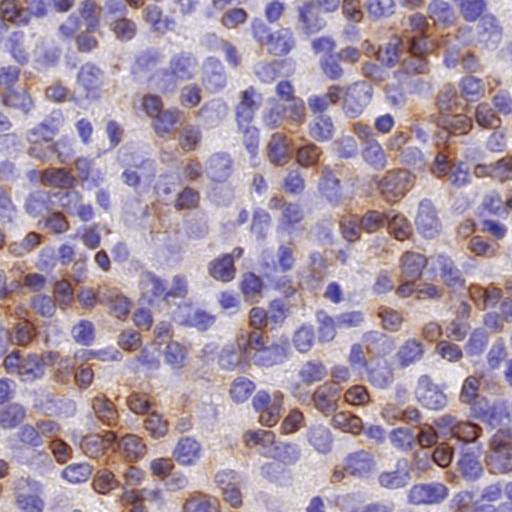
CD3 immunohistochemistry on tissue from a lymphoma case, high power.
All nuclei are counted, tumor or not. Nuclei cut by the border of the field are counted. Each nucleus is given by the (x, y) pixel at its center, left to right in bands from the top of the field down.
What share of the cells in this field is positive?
43%: 89 of 209.
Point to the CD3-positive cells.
(15, 11); (62, 4); (85, 42); (89, 14); (123, 28); (134, 2); (233, 17); (349, 54); (351, 10); (416, 20)
(422, 45); (471, 63); (57, 92); (152, 104); (166, 122); (191, 94); (294, 110); (414, 65); (445, 97); (452, 123)
(493, 109); (57, 178); (189, 137); (193, 170); (279, 148); (308, 155); (396, 184); (440, 164); (496, 170); (2, 238)
(26, 244); (55, 222); (188, 198); (350, 226); (372, 220); (399, 227); (465, 229); (482, 246); (33, 281); (63, 291)
(87, 298); (103, 259); (114, 301); (222, 267); (250, 283); (258, 317); (389, 318); (406, 288); (411, 265); (429, 291)
(463, 310); (477, 295); (493, 294); (12, 361); (23, 333); (50, 357); (84, 376); (130, 338); (164, 332); (259, 339)
(339, 372); (431, 332); (449, 351); (458, 330); (96, 444); (104, 409); (132, 447); (139, 402); (156, 425); (257, 437)
(273, 410); (292, 422); (326, 397); (347, 422); (357, 395); (426, 435); (443, 425); (466, 431); (469, 390); (3, 468)
(60, 450); (103, 481); (133, 500); (134, 476); (161, 467); (201, 502); (231, 496); (443, 454); (499, 459)
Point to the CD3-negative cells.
(17, 47); (38, 7); (70, 25); (114, 8); (150, 13); (260, 29); (273, 10); (281, 41); (323, 43); (328, 4)
(379, 8); (391, 50); (441, 11); (451, 56); (470, 8); (488, 31); (4, 122); (9, 75); (18, 99); (47, 127)
(90, 76); (164, 80); (183, 64); (212, 112); (213, 75); (243, 115); (252, 96); (264, 72); (273, 113); (284, 66)
(284, 88); (317, 103); (321, 127); (330, 66); (356, 98); (384, 122); (395, 95); (471, 88); (82, 167); (83, 128)
(113, 134); (129, 176); (166, 188); (220, 166); (251, 140); (259, 184); (293, 181); (329, 185); (345, 147); (373, 154)
(413, 158); (460, 174); (496, 141); (36, 203); (66, 253); (85, 212); (92, 239); (103, 198); (120, 251); (242, 216)
(260, 223); (292, 214); (426, 219); (493, 227); (495, 204); (2, 282); (42, 305); (142, 318); (178, 286); (202, 319)
(229, 299); (277, 310); (285, 257); (332, 291); (348, 318); (383, 283); (448, 271); (506, 309); (3, 341); (31, 367)
(84, 332); (99, 353); (176, 351); (227, 356); (269, 357); (303, 337); (312, 371); (325, 327); (358, 355); (377, 342)
(379, 372); (409, 352); (476, 342); (492, 320); (497, 352); (508, 372); (6, 390); (11, 414); (29, 435); (47, 428)
(55, 405); (241, 388); (260, 400); (318, 437); (377, 432); (402, 438); (429, 393); (31, 502); (76, 472); (185, 451)
(227, 478); (282, 452); (315, 504); (359, 462); (396, 475); (428, 492); (460, 499); (469, 468); (491, 492); (509, 489)